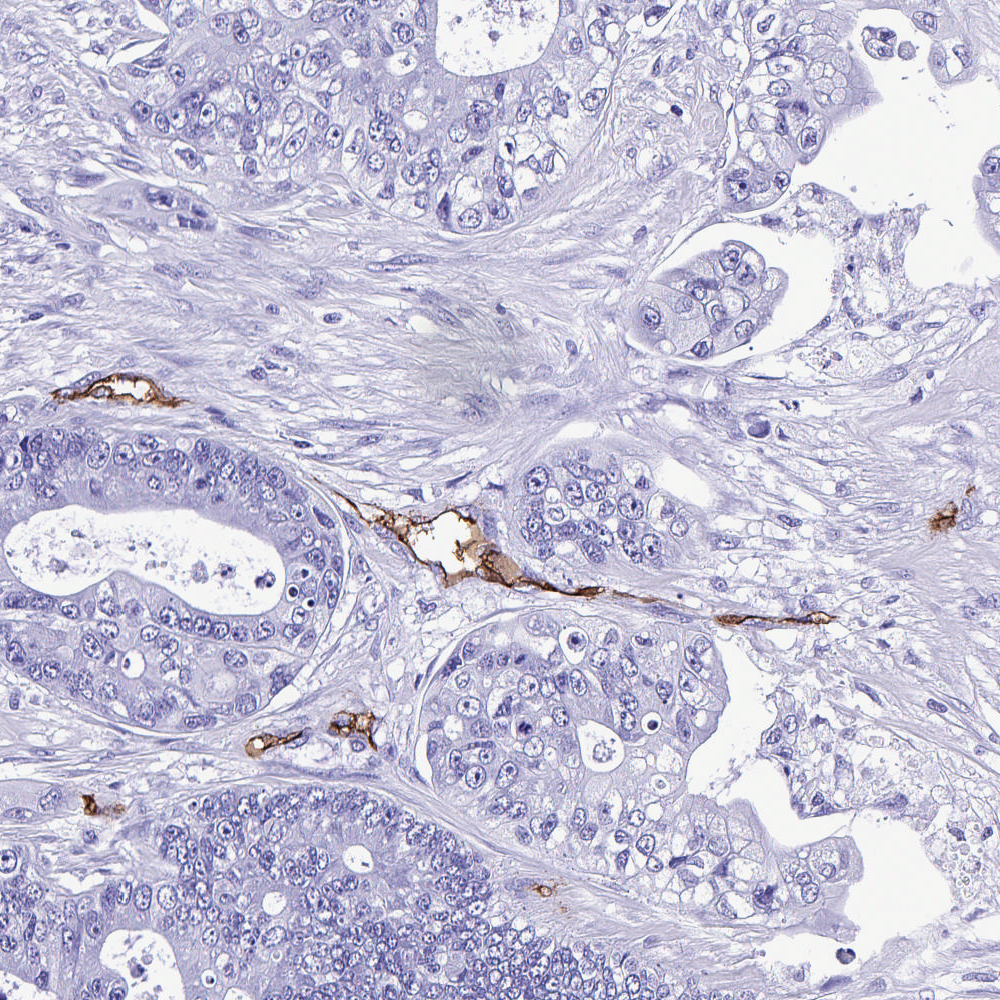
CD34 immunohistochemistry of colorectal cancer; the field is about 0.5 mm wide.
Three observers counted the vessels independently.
The field holds about 8 CD34-positive vessels, or roughly 30 per mm². The observers' counts ran from 7 to 9.